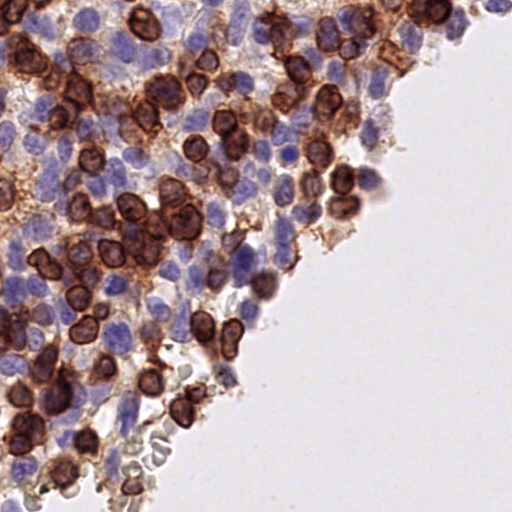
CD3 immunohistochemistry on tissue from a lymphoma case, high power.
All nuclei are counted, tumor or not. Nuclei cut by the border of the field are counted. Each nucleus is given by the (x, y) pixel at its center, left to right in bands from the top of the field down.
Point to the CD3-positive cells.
(3, 27) (15, 10) (84, 51) (144, 24) (208, 60) (281, 40) (327, 35) (349, 48) (358, 20) (391, 4)
(394, 56) (417, 11) (439, 10) (36, 64) (58, 117) (79, 91) (144, 114) (165, 90) (195, 82) (224, 122)
(225, 82) (283, 101) (298, 69) (327, 102) (71, 180) (91, 159) (172, 191) (194, 147) (237, 143) (311, 184)
(320, 152) (342, 179) (368, 178) (369, 134) (6, 193) (78, 206) (80, 253) (105, 216) (111, 252) (131, 207)
(133, 238) (150, 254) (156, 225) (186, 223) (233, 239) (342, 206) (43, 315) (44, 263) (77, 297) (89, 275)
(101, 310) (216, 278) (263, 283) (15, 334) (44, 364) (84, 330) (102, 370) (150, 382) (151, 335) (202, 325)
(231, 337) (20, 396) (20, 444) (36, 425) (57, 396) (78, 394) (86, 441) (181, 411) (196, 390) (64, 473)
(132, 485)
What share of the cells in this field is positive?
58% (71 positive).